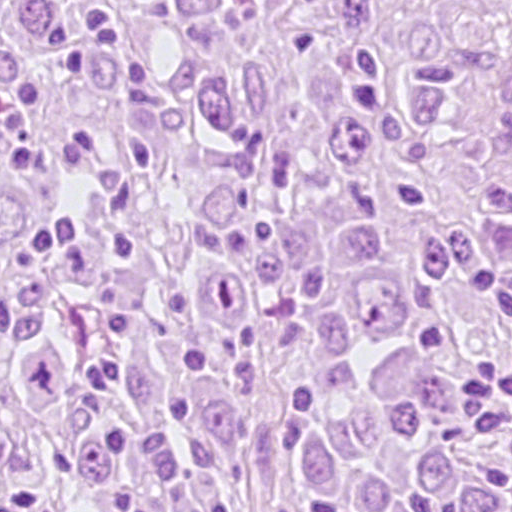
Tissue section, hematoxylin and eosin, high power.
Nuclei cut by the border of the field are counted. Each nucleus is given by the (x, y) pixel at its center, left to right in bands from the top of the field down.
The field holds 124 nuclei.
Nuclei:
(35, 15), (56, 35), (73, 59), (95, 18), (106, 36), (159, 9), (196, 6), (303, 41), (344, 62), (354, 12)
(365, 61), (423, 41), (472, 58), (7, 67), (13, 120), (26, 93), (104, 72), (136, 71), (137, 94), (172, 119)
(182, 76), (214, 106), (253, 86), (364, 94), (391, 127), (426, 103), (435, 73), (20, 157), (22, 135), (38, 157)
(71, 153), (82, 139), (109, 179), (140, 154), (216, 158), (239, 133), (243, 165), (253, 143), (280, 168), (349, 140)
(417, 150), (10, 216), (42, 240), (64, 229), (120, 197), (121, 244), (207, 239), (219, 204), (236, 240), (242, 197)
(262, 230), (298, 246), (360, 198), (362, 240), (409, 194), (460, 246), (498, 196), (502, 238), (3, 317), (22, 257)
(30, 294), (75, 257), (176, 302), (225, 293), (268, 267), (281, 308), (312, 282), (378, 303), (421, 293), (434, 258)
(483, 279), (504, 301), (26, 327), (42, 376), (78, 326), (94, 377), (108, 368), (117, 322), (194, 359), (228, 346)
(244, 375), (246, 336), (290, 333), (333, 333), (340, 372), (431, 336), (486, 370), (79, 420), (91, 401), (114, 440)
(137, 384), (153, 442), (179, 408), (219, 419), (242, 428), (291, 433), (301, 398), (340, 438), (362, 426), (404, 417)
(433, 394), (450, 433), (472, 407), (476, 388), (488, 421), (506, 384), (18, 463), (23, 498), (61, 462), (94, 462)
(122, 500), (164, 463), (200, 454), (219, 508), (236, 471), (263, 450), (316, 460), (321, 506), (374, 496), (419, 502)
(433, 470), (448, 507), (477, 500), (496, 477)